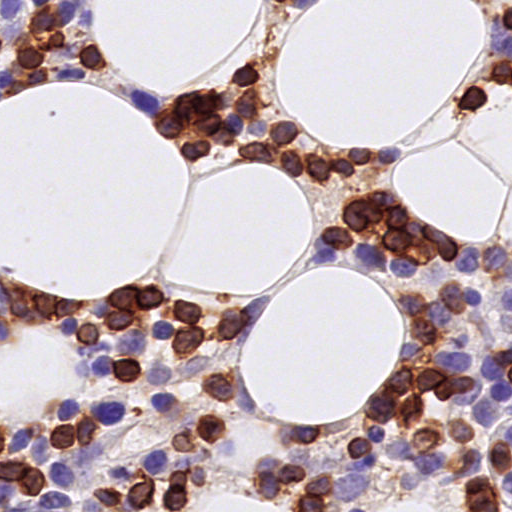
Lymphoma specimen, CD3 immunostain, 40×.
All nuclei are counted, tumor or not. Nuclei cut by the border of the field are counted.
CD3-positive cells: about 56% of roughly 130 counted